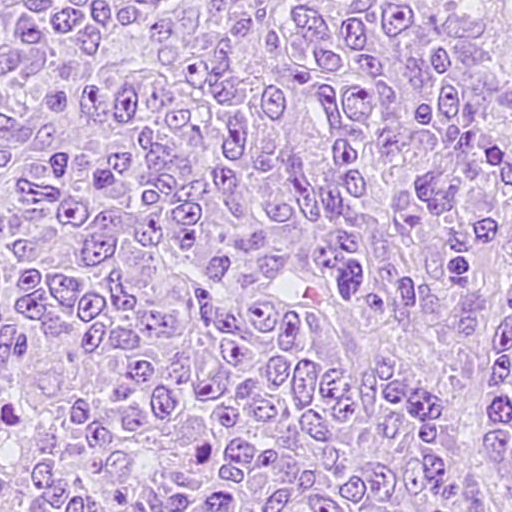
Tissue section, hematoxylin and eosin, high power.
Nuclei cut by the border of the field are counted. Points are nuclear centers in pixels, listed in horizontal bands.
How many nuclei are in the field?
The field holds 154 nuclei.
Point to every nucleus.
(8, 58) (30, 34) (34, 62) (37, 4) (64, 19) (78, 1) (87, 39) (100, 12) (126, 14) (160, 30)
(167, 53) (224, 48) (241, 27) (260, 14) (271, 40) (310, 24) (327, 59) (353, 33) (360, 5) (395, 17)
(440, 60) (462, 26) (55, 99) (91, 104) (124, 104) (176, 117) (195, 73) (226, 90) (272, 101) (302, 77)
(329, 104) (357, 102) (369, 64) (423, 113) (447, 100) (4, 157) (12, 131) (36, 191) (43, 136) (58, 163)
(81, 160) (101, 178) (119, 160) (144, 138) (159, 156) (165, 182) (191, 190) (223, 179) (235, 135) (262, 163)
(268, 146) (300, 188) (343, 152) (354, 182) (389, 142) (422, 140) (425, 184) (461, 137) (493, 154) (505, 173)
(23, 249) (36, 213) (71, 212) (97, 248) (105, 220) (149, 196) (149, 231) (183, 238) (186, 213) (256, 239)
(277, 210) (330, 199) (346, 240) (399, 200) (412, 220) (443, 201) (458, 240) (484, 229) (28, 279) (31, 304)
(63, 288) (90, 305) (119, 292) (203, 304) (217, 267) (262, 315) (269, 264) (312, 294) (327, 256) (349, 279)
(373, 300) (406, 289) (433, 265) (458, 264) (458, 280) (473, 302) (5, 339) (19, 345) (54, 325) (93, 336)
(123, 337) (140, 370) (156, 323) (179, 367) (225, 322) (231, 350) (277, 369) (287, 330) (303, 383) (311, 320)
(334, 382) (384, 368) (466, 325) (499, 370) (502, 335) (8, 414) (79, 411) (97, 435) (121, 391) (133, 417)
(161, 401) (211, 385) (224, 415) (243, 388) (260, 409) (315, 425) (343, 408) (368, 392) (390, 424) (395, 389)
(424, 404) (427, 432) (495, 443) (499, 408) (41, 474) (56, 493) (75, 504) (96, 465) (117, 462) (176, 502)
(202, 452) (218, 501) (230, 472) (238, 450) (266, 457) (277, 500) (306, 478) (322, 503) (329, 457) (352, 489)
(378, 480) (413, 476) (433, 466) (443, 488)